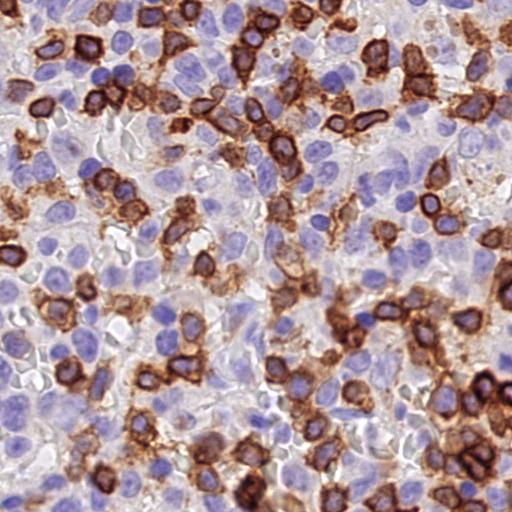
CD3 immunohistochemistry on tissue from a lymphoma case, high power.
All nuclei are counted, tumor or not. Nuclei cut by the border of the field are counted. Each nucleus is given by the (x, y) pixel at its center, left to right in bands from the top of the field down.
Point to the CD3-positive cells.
(7, 5) (50, 49) (87, 47) (103, 13) (150, 16) (172, 42) (175, 18) (189, 9) (243, 60) (252, 37)
(265, 21) (302, 14) (329, 5) (346, 24) (376, 57) (413, 59) (505, 33) (18, 90) (42, 106) (94, 101)
(113, 92) (134, 102) (166, 101) (179, 124) (207, 100) (226, 121) (253, 109) (288, 90) (336, 123) (343, 104)
(367, 119) (419, 84) (475, 106) (476, 67) (504, 107) (55, 188) (106, 179) (124, 191) (173, 150) (233, 154)
(263, 131) (282, 146) (290, 170) (438, 175) (10, 203) (11, 254) (93, 198) (133, 210) (176, 229) (185, 204)
(280, 208) (345, 214) (385, 232) (430, 203) (446, 223) (491, 237) (507, 238) (58, 312) (85, 286) (121, 301)
(204, 264) (284, 296) (290, 262) (388, 310) (414, 296) (435, 309) (469, 318) (503, 274) (508, 298) (69, 370)
(98, 383) (148, 379) (185, 364) (190, 326) (275, 366) (329, 357) (336, 320) (354, 336) (423, 333) (88, 443)
(138, 422) (300, 387) (314, 427) (355, 391) (444, 401) (468, 435) (470, 403) (483, 385) (496, 419) (506, 393)
(104, 478) (207, 480) (208, 448) (249, 453) (249, 491) (292, 503) (326, 453) (334, 500) (382, 499) (435, 458)
(447, 496) (451, 464) (473, 466) (473, 507) (482, 450)
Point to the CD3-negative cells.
(36, 23) (55, 8) (121, 41) (122, 11) (151, 47) (152, 1) (206, 23) (212, 59) (232, 17) (275, 5)
(302, 46) (315, 27) (342, 41) (394, 55) (417, 1) (458, 2) (46, 70) (58, 117) (67, 100) (76, 65)
(99, 75) (123, 74) (155, 127) (186, 86) (189, 66) (227, 76) (234, 104) (263, 66) (273, 108) (309, 116)
(336, 79) (369, 98) (402, 123) (418, 107) (446, 126) (492, 119) (509, 82) (14, 157) (22, 175) (41, 129)
(43, 167) (66, 145) (88, 167) (127, 142) (168, 180) (204, 134) (205, 182) (242, 183) (253, 152) (266, 176)
(305, 183) (317, 150) (327, 172) (364, 190) (382, 181) (400, 169) (423, 161) (470, 140) (46, 246) (60, 211)
(145, 249) (150, 228) (211, 206) (235, 245) (252, 251) (272, 239) (310, 242) (319, 221) (352, 244) (405, 200)
(418, 224) (419, 251) (457, 248) (7, 291) (31, 271) (56, 280) (78, 256) (90, 312) (112, 276) (145, 270)
(163, 313) (239, 313) (274, 275) (373, 278) (397, 259) (483, 261) (4, 371) (15, 344) (15, 381) (26, 362)
(46, 382) (59, 351) (84, 344) (166, 340) (214, 379) (244, 372) (255, 335) (283, 324) (358, 360) (365, 320)
(386, 368) (505, 362) (15, 411) (17, 445) (47, 401) (101, 423) (159, 406) (184, 421) (260, 421) (263, 399)
(282, 432) (283, 403) (328, 391) (348, 412) (355, 441) (394, 442) (399, 409) (404, 391) (408, 447) (413, 419)
(425, 440) (12, 502) (53, 483) (68, 504) (98, 501) (129, 483) (160, 467) (172, 497) (181, 462) (214, 502)
(294, 475) (347, 458) (358, 488) (380, 452) (410, 492) (468, 489) (496, 498)
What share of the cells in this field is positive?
43%: 105 of 242.